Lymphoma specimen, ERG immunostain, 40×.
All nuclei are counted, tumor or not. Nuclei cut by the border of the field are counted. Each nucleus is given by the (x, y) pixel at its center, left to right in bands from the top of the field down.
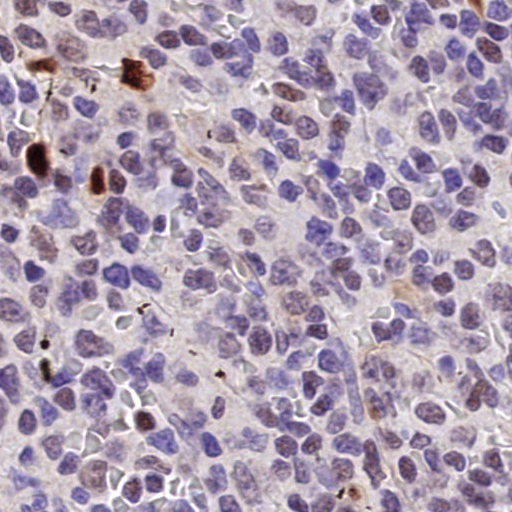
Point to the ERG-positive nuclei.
(5, 49), (26, 7), (29, 35), (59, 8), (70, 47), (88, 23), (113, 26), (138, 10), (153, 56), (167, 39)
(191, 35), (221, 49), (284, 5), (305, 13), (381, 14), (437, 2), (488, 49), (42, 64), (59, 109), (84, 73)
(127, 114), (134, 74), (156, 121), (190, 83), (266, 127), (282, 114), (287, 91), (288, 66), (305, 127), (324, 81)
(340, 123), (419, 67), (428, 127), (446, 123), (463, 96), (17, 141), (37, 159), (62, 182), (66, 146), (83, 131)
(97, 179), (116, 181), (131, 161), (163, 142), (181, 172), (211, 155), (214, 183), (225, 137), (238, 171), (289, 148)
(311, 183), (360, 189), (479, 174), (493, 143), (14, 198), (42, 245), (85, 242), (113, 209), (159, 223), (194, 239)
(205, 194), (210, 216), (246, 236), (254, 195), (265, 226), (349, 227), (379, 218), (398, 197), (403, 241), (422, 219)
(462, 219), (466, 196), (483, 251), (8, 264), (11, 309), (38, 295), (64, 308), (88, 265), (89, 289), (114, 301)
(200, 279), (218, 256), (257, 311), (283, 271), (295, 302), (314, 314), (319, 283), (343, 264), (352, 280), (394, 263)
(443, 283), (463, 268), (470, 315), (499, 297), (10, 381), (25, 339), (90, 343), (98, 382), (118, 375), (228, 345)
(238, 323), (260, 340), (281, 341), (311, 382), (316, 330), (369, 367), (381, 331), (388, 370), (470, 341), (472, 367)
(508, 363), (2, 407), (27, 421), (53, 445), (65, 398), (74, 440), (91, 445), (101, 426), (120, 425), (126, 397)
(144, 420), (147, 399), (180, 425), (199, 419), (218, 406), (255, 384), (266, 414), (284, 408), (285, 445), (312, 443)
(321, 405), (334, 387), (336, 420), (353, 389), (373, 403), (390, 439), (419, 440), (430, 412), (464, 435), (476, 395)
(490, 396), (69, 463), (95, 475), (114, 476), (115, 451), (120, 505), (132, 489), (150, 463), (153, 482), (228, 504)
(245, 482), (279, 469), (297, 502), (301, 471), (323, 503), (342, 467), (372, 463), (406, 467), (438, 505), (455, 459)
(466, 488), (480, 477), (481, 500), (493, 460)
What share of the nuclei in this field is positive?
64% (164 positive).